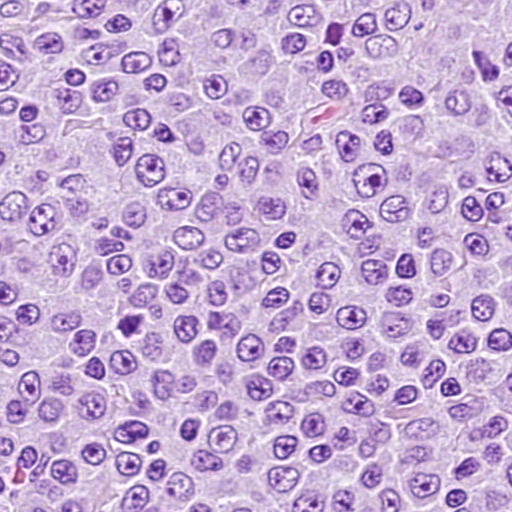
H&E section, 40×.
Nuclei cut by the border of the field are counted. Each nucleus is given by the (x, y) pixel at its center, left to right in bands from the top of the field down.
Nuclei:
(9, 7), (12, 45), (48, 42), (85, 32), (87, 7), (96, 52), (117, 23), (134, 61), (167, 13), (168, 51)
(221, 37), (238, 2), (247, 38), (260, 62), (292, 42), (302, 14), (324, 60), (333, 32), (343, 52), (364, 24)
(381, 45), (397, 16), (427, 3), (508, 54), (6, 75), (7, 104), (27, 112), (67, 99), (73, 76), (104, 89)
(136, 118), (154, 81), (179, 101), (214, 86), (256, 117), (271, 97), (333, 88), (373, 113), (378, 90), (410, 95)
(457, 100), (467, 74), (484, 65), (505, 97), (2, 156), (28, 133), (72, 182), (121, 150), (149, 169), (163, 132)
(196, 145), (220, 179), (228, 155), (247, 169), (274, 140), (307, 182), (311, 142), (346, 144), (369, 178), (383, 141)
(466, 179), (497, 168), (12, 205), (41, 218), (100, 222), (107, 245), (119, 232), (135, 214), (173, 197), (187, 236)
(208, 205), (242, 239), (271, 206), (284, 239), (354, 223), (369, 244), (393, 208), (424, 235), (437, 198), (471, 209)
(475, 243), (493, 200), (508, 232), (5, 293), (27, 313), (61, 258), (90, 276), (118, 263), (124, 283), (142, 294)
(155, 310), (159, 265), (175, 292), (190, 276), (209, 258), (216, 292), (241, 278), (269, 261), (275, 296), (281, 319)
(318, 301), (326, 274), (350, 316), (373, 270), (398, 295), (405, 265), (439, 261), (439, 299), (481, 306), (6, 327)
(9, 357), (61, 383), (65, 320), (82, 341), (95, 368), (122, 361), (129, 323), (151, 344), (185, 327), (185, 383)
(204, 351), (223, 322), (224, 371), (249, 347), (279, 366), (284, 344), (313, 357), (346, 375), (353, 347), (375, 360)
(378, 383), (394, 323), (410, 354), (432, 372), (434, 327), (462, 341), (478, 368), (499, 339), (508, 382), (5, 445)
(14, 411), (29, 386), (49, 408), (57, 442), (91, 404), (130, 431), (140, 400), (152, 446), (162, 384), (189, 428)
(206, 400), (221, 437), (224, 410), (258, 387), (278, 411), (283, 445), (312, 424), (325, 386), (343, 437), (357, 403)
(380, 432), (404, 394), (420, 427), (449, 386), (460, 411), (489, 428), (2, 484), (18, 475), (26, 457), (38, 509)
(40, 465), (63, 470), (70, 507), (93, 453), (127, 463), (135, 498), (155, 469), (179, 485), (199, 508), (205, 460)
(241, 509), (243, 463), (282, 477), (309, 501), (319, 452), (342, 501), (365, 448), (371, 475), (390, 500), (414, 454)
(424, 484), (455, 497), (466, 467), (492, 452), (495, 499), (509, 473)
The field holds 196 nuclei.